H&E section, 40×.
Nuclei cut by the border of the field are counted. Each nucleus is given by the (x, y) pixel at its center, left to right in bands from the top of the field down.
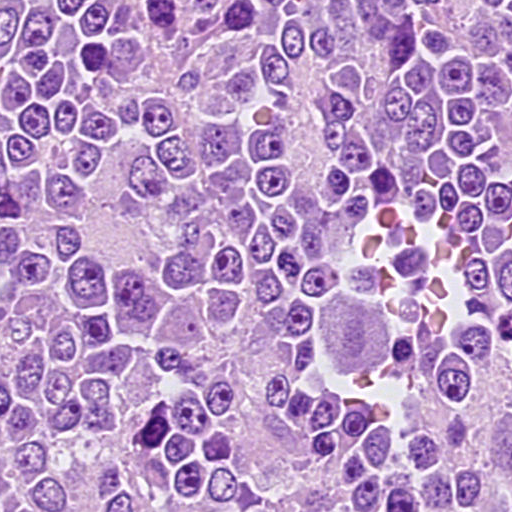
Nuclei:
(6, 23); (36, 28); (37, 58); (69, 4); (92, 55); (94, 16); (119, 19); (126, 53); (160, 11); (239, 14)
(292, 41); (322, 42); (401, 44); (435, 40); (483, 36); (19, 90); (34, 120); (48, 84); (64, 117); (82, 94)
(96, 125); (128, 112); (157, 119); (187, 80); (240, 86); (261, 115); (275, 68); (340, 106); (398, 103); (418, 77)
(420, 126); (454, 75); (461, 110); (494, 87); (18, 147); (60, 190); (87, 159); (146, 176); (173, 152); (213, 144)
(268, 145); (271, 181); (334, 134); (337, 181); (356, 157); (381, 179); (428, 179); (438, 163); (462, 142); (471, 180)
(7, 205); (8, 239); (67, 240); (191, 232); (261, 246); (282, 224); (312, 243); (353, 210); (370, 245); (386, 216)
(409, 234); (423, 202); (441, 251); (443, 220); (447, 196); (453, 239); (464, 255); (470, 218); (497, 197); (34, 267)
(87, 277); (128, 289); (143, 308); (180, 270); (222, 302); (227, 263); (268, 288); (287, 264); (298, 319); (319, 280)
(365, 278); (385, 278); (409, 309); (410, 261); (437, 287); (437, 319); (474, 304); (475, 273); (506, 279); (20, 327)
(29, 372); (64, 345); (94, 329); (111, 359); (168, 358); (303, 354); (363, 380); (401, 350); (475, 341); (505, 326)
(3, 399); (22, 418); (57, 387); (67, 416); (97, 392); (97, 417); (154, 431); (178, 447); (189, 415); (216, 446)
(220, 397); (277, 390); (299, 403); (321, 415); (323, 442); (352, 401); (354, 423); (377, 413); (378, 444); (453, 384)
(455, 432); (30, 457); (49, 495); (108, 482); (119, 503); (188, 478); (222, 484); (246, 497); (352, 469); (367, 492)
(399, 501); (422, 452); (436, 492); (466, 488)
The field holds 134 nuclei.